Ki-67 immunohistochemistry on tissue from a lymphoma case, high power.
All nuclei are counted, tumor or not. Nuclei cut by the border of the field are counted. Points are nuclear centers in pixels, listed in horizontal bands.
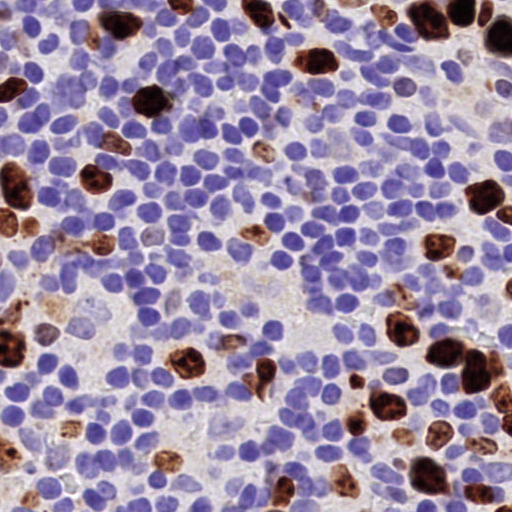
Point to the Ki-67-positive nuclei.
(5, 10), (94, 40), (120, 22), (181, 5), (258, 12), (315, 60), (319, 9), (351, 3), (384, 14), (429, 22)
(461, 11), (485, 12), (500, 37), (10, 88), (149, 100), (15, 185), (95, 179), (104, 138), (263, 153), (7, 222)
(29, 225), (102, 243), (152, 236), (256, 233), (438, 245), (483, 195), (504, 214), (11, 313), (174, 303), (402, 298)
(508, 286), (10, 347), (44, 334), (186, 361), (225, 340), (264, 374), (355, 380), (400, 327), (446, 352), (474, 373)
(494, 362), (71, 428), (356, 422), (387, 406), (404, 437), (437, 435), (480, 445), (501, 397), (507, 423), (8, 455)
(30, 499), (167, 460), (282, 491), (343, 481), (427, 476), (478, 493), (504, 508)
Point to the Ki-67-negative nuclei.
(2, 61), (8, 38), (26, 4), (31, 26), (48, 43), (78, 30), (80, 59), (83, 4), (107, 47), (110, 2)
(146, 4), (148, 60), (149, 27), (163, 46), (166, 17), (182, 35), (185, 62), (198, 16), (202, 46), (215, 3)
(220, 29), (233, 54), (238, 26), (253, 53), (274, 49), (292, 8), (294, 39), (338, 24), (352, 52), (370, 35)
(386, 63), (392, 41), (405, 33), (2, 116), (29, 97), (30, 122), (32, 72), (44, 111), (65, 123), (70, 89)
(88, 80), (107, 117), (108, 87), (123, 105), (128, 84), (162, 125), (166, 72), (179, 87), (189, 127), (200, 84)
(214, 66), (224, 82), (235, 71), (247, 127), (248, 82), (258, 107), (269, 91), (278, 77), (283, 117), (302, 94)
(312, 122), (321, 86), (331, 113), (346, 98), (366, 118), (372, 76), (379, 100), (398, 124), (403, 86), (420, 64)
(427, 96), (433, 125), (451, 70), (462, 125), (499, 66), (503, 88), (12, 144), (37, 152), (60, 184), (62, 167)
(105, 161), (133, 128), (136, 168), (148, 151), (152, 189), (165, 172), (173, 145), (188, 175), (205, 159), (207, 128)
(214, 181), (229, 133), (232, 171), (233, 155), (261, 176), (293, 185), (294, 150), (315, 179), (318, 147), (345, 174)
(361, 136), (364, 190), (370, 168), (392, 189), (395, 141), (407, 171), (416, 188), (420, 148), (434, 167), (439, 188)
(440, 147), (457, 171), (496, 134), (503, 160), (507, 180), (41, 248), (47, 196), (72, 225), (74, 200), (102, 220)
(121, 198), (126, 238), (150, 211), (173, 200), (178, 222), (178, 239), (196, 197), (207, 241), (219, 206), (239, 250)
(242, 195), (272, 200), (274, 222), (292, 240), (294, 214), (313, 228), (324, 244), (325, 213), (340, 195), (345, 235)
(348, 213), (367, 237), (373, 208), (388, 228), (397, 243), (400, 208), (409, 222), (425, 209), (445, 209), (465, 254)
(490, 248), (496, 229), (508, 252), (5, 285), (18, 258), (48, 282), (68, 275), (84, 259), (103, 266), (112, 281)
(134, 277), (135, 256), (146, 296), (147, 315), (155, 273), (176, 257), (199, 303), (209, 278), (219, 300), (229, 319)
(248, 309), (280, 260), (310, 272), (313, 286), (320, 303), (332, 260), (336, 279), (346, 302), (357, 276), (366, 258)
(374, 281), (382, 299), (395, 260), (411, 282), (425, 308), (427, 269), (435, 285), (450, 309), (453, 290), (472, 276)
(491, 262), (46, 363), (68, 375), (81, 328), (117, 376), (120, 350), (140, 377), (141, 354), (160, 331), (161, 377)
(180, 328), (238, 361), (260, 347), (272, 330), (285, 363), (306, 360), (329, 366), (342, 333), (353, 360), (367, 334)
(374, 382), (380, 355), (395, 375), (426, 383), (439, 330), (449, 383), (470, 327), (505, 335), (11, 416), (17, 391)
(29, 439), (41, 410), (52, 395), (80, 402), (94, 433), (108, 399), (119, 431), (130, 400), (141, 417), (148, 442)
(154, 398), (179, 398), (204, 392), (224, 426), (237, 391), (277, 440), (296, 398), (298, 420), (309, 384), (330, 394)
(332, 429), (358, 445), (416, 396), (439, 408), (464, 409), (468, 428), (488, 423), (48, 487), (56, 455), (63, 505)
(86, 464), (93, 499), (105, 460), (105, 489), (126, 458), (138, 505), (156, 479), (165, 503), (185, 484), (201, 504)
(223, 452), (232, 484), (232, 509), (246, 495), (248, 451), (262, 497), (293, 469), (303, 486), (304, 505), (321, 486)
(328, 452), (385, 473), (396, 493), (426, 506), (454, 450), (455, 507), (471, 474), (496, 470), (499, 493)
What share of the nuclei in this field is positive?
17%: 57 of 336.